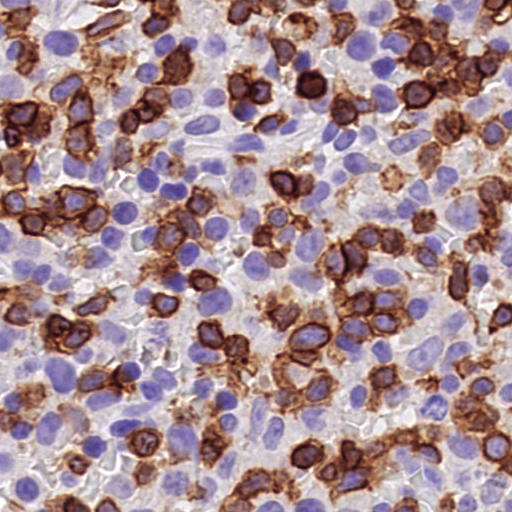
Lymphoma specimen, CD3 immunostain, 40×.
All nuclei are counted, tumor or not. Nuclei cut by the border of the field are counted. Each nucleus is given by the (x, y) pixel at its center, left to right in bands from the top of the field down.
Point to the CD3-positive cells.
(20, 18); (106, 22); (111, 2); (153, 26); (162, 7); (241, 10); (281, 49); (306, 1); (343, 26); (404, 2)
(421, 53); (436, 29); (487, 63); (493, 3); (502, 14); (23, 113); (24, 67); (80, 109); (129, 122); (146, 113)
(156, 95); (176, 66); (237, 86); (260, 91); (268, 123); (310, 84); (343, 112); (362, 105); (417, 93); (455, 122)
(469, 73); (11, 135); (11, 167); (77, 140); (122, 151); (283, 182); (305, 184); (392, 178); (429, 157); (442, 132)
(492, 133); (13, 202); (31, 223); (75, 201); (95, 218); (169, 237); (189, 224); (199, 204); (262, 237); (277, 217)
(353, 254); (367, 235); (392, 241); (424, 221); (489, 192); (16, 314); (93, 304); (165, 304); (201, 280); (276, 258)
(284, 315); (335, 262); (363, 303); (384, 299); (426, 257); (458, 279); (502, 313); (57, 324); (77, 336); (92, 380)
(209, 334); (236, 346); (303, 357); (309, 337); (383, 376); (384, 323); (35, 393); (144, 442); (282, 398); (317, 390)
(481, 386); (495, 445); (75, 506); (77, 465); (107, 506); (144, 473); (237, 506); (253, 483); (304, 456); (329, 472)
(349, 453); (351, 480); (406, 505); (428, 452)
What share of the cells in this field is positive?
44% (94 positive).